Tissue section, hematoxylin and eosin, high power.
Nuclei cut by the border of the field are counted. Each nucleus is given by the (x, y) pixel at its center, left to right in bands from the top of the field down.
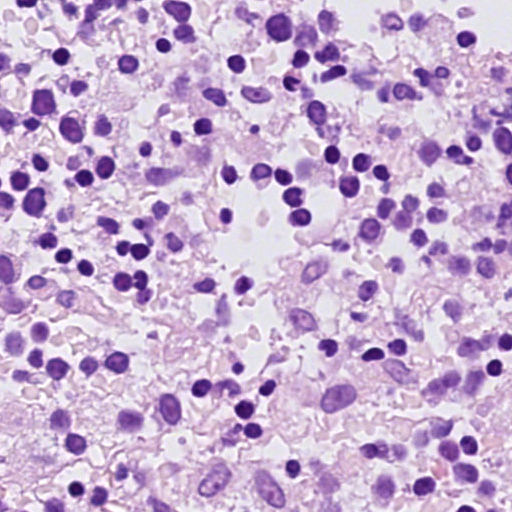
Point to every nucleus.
(3, 61), (25, 2), (60, 54), (69, 9), (89, 13), (102, 3), (119, 2), (126, 63), (141, 15), (162, 44)
(178, 9), (183, 32), (236, 63), (245, 14), (279, 28), (300, 58), (305, 36), (325, 21), (326, 53), (392, 20)
(417, 21), (465, 38), (5, 118), (21, 70), (31, 123), (42, 102), (78, 87), (101, 126), (202, 125), (214, 95)
(255, 93), (290, 82), (316, 112), (333, 72), (383, 92), (403, 90), (421, 75), (441, 70), (497, 72), (18, 179)
(39, 162), (70, 129), (72, 162), (84, 177), (104, 167), (145, 148), (158, 174), (175, 137), (228, 173), (254, 128)
(260, 171), (282, 176), (331, 154), (349, 185), (361, 160), (381, 172), (430, 151), (434, 190), (453, 151), (473, 142)
(503, 139), (509, 172), (5, 198), (34, 201), (47, 240), (61, 215), (62, 254), (107, 224), (122, 248), (138, 223)
(139, 251), (148, 239), (159, 209), (174, 242), (186, 197), (225, 214), (292, 196), (300, 217), (339, 245), (369, 228)
(384, 207), (401, 218), (411, 202), (419, 237), (435, 215), (438, 247), (482, 244), (499, 245), (502, 215), (5, 268)
(11, 303), (37, 282), (66, 297), (85, 267), (121, 281), (140, 280), (144, 295), (204, 284), (222, 312), (242, 284)
(302, 318), (313, 270), (358, 315), (367, 289), (395, 264), (451, 308), (460, 264), (487, 267), (14, 344), (20, 375)
(35, 357), (40, 331), (56, 367), (89, 365), (116, 361), (237, 367), (328, 347), (373, 354), (397, 345), (397, 369)
(407, 325), (451, 378), (468, 348), (473, 381), (487, 340), (493, 367), (505, 341), (60, 420), (75, 442), (129, 420)
(169, 409), (201, 387), (225, 387), (231, 435), (243, 408), (252, 430), (267, 387), (338, 397), (382, 447), (436, 386)
(441, 427), (468, 444), (53, 505), (75, 488), (99, 496), (121, 471), (158, 505), (214, 480), (268, 488), (293, 467)
(328, 483), (368, 450), (384, 484), (399, 451), (424, 485), (449, 449), (465, 472), (466, 508), (486, 488)
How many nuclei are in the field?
The field holds 159 nuclei.